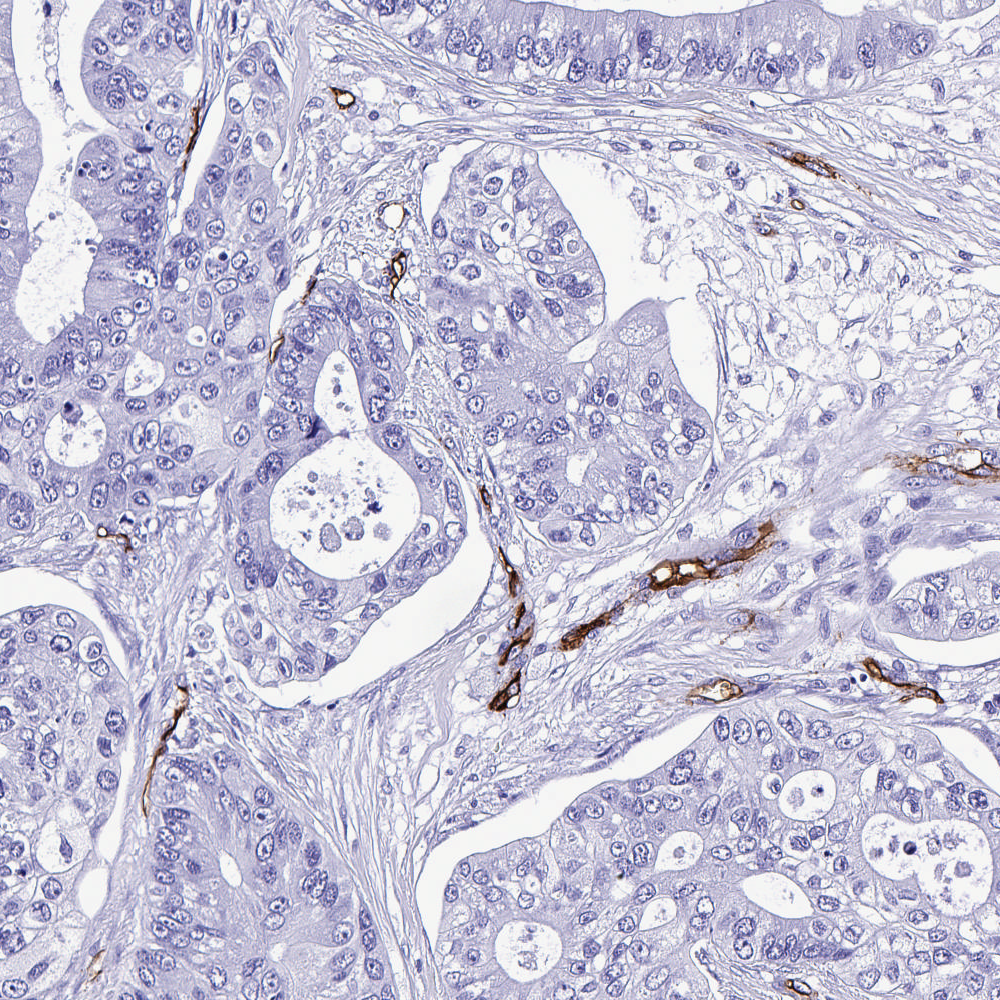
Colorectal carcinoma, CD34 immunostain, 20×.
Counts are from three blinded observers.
Vessel count, median: 20
Range across observers: 19 to 21
Microvessel density: about 80 per mm²